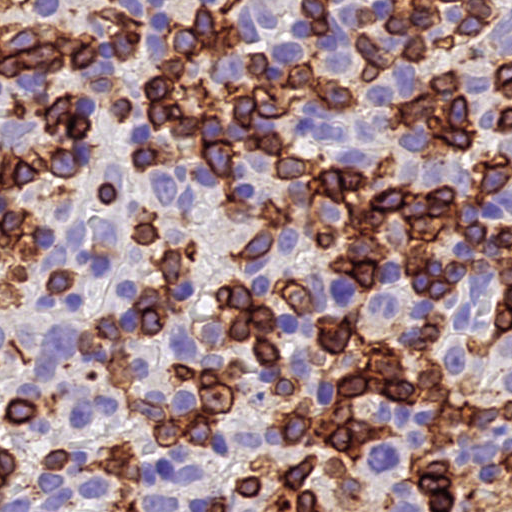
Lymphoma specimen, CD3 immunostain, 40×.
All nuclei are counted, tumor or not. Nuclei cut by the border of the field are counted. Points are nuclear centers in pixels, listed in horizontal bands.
Positive:
(22, 39) (38, 54) (68, 45) (83, 57) (108, 14) (121, 46) (128, 21) (133, 36) (184, 41) (203, 21)
(313, 7) (319, 26) (364, 16) (369, 50) (395, 25) (414, 48) (422, 17) (444, 42) (470, 25) (477, 7)
(8, 65) (55, 64) (56, 111) (78, 126) (101, 85) (120, 108) (155, 88) (157, 113) (172, 68) (174, 111)
(185, 127) (243, 108) (257, 64) (261, 94) (267, 110) (300, 74) (339, 96) (369, 72) (393, 116) (417, 108)
(434, 125) (445, 81) (457, 111) (504, 74) (506, 118) (507, 89) (7, 171) (23, 173) (62, 162) (81, 152)
(143, 156) (212, 129) (218, 156) (235, 132) (251, 144) (271, 144) (289, 167) (332, 184) (351, 179) (456, 137)
(493, 180) (498, 159) (2, 204) (12, 219) (45, 239) (106, 193) (144, 233) (258, 244) (274, 214) (324, 238)
(359, 248) (373, 217) (388, 201) (417, 209) (424, 227) (437, 208) (444, 194) (475, 232) (490, 247) (505, 237)
(5, 295) (58, 282) (145, 301) (170, 265) (222, 295) (240, 297) (263, 316) (297, 298) (342, 264) (363, 273)
(416, 259) (419, 282) (434, 268) (436, 289) (453, 273) (479, 265) (503, 319) (506, 276) (508, 298) (88, 343)
(109, 327) (119, 373) (150, 322) (183, 372) (207, 377) (231, 371) (239, 327) (266, 349) (335, 337) (387, 369)
(428, 378) (429, 332) (19, 410) (147, 409) (168, 434) (199, 433) (215, 397) (283, 387) (294, 429) (301, 408)
(340, 438) (341, 415) (352, 385) (359, 425) (375, 384) (399, 390) (436, 393) (468, 413) (485, 418) (507, 410)
(5, 463) (55, 459) (132, 472) (215, 507) (248, 486) (299, 473) (306, 502) (334, 467) (350, 485) (432, 483)
(435, 468) (440, 502) (489, 473) (508, 462)
CD3-positive cells: 144 (54% of all counted)